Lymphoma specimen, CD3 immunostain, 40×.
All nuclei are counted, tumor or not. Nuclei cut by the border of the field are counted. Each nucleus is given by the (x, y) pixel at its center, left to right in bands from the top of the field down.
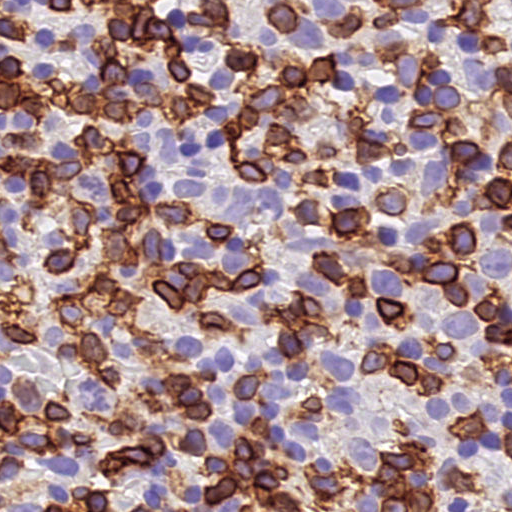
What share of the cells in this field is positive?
48% (130 positive).
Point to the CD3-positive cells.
(6, 27) (60, 3) (108, 47) (118, 29) (124, 9) (140, 22) (158, 30) (199, 19) (215, 10) (240, 59)
(282, 17) (344, 26) (385, 19) (401, 2) (470, 12) (492, 44) (8, 94) (10, 67) (31, 104) (56, 84)
(60, 99) (83, 103) (113, 71) (114, 109) (115, 92) (148, 93) (178, 70) (181, 108) (198, 94) (248, 117)
(293, 76) (320, 69) (354, 124) (426, 119) (455, 126) (504, 78) (507, 104) (10, 140) (39, 182) (67, 169)
(93, 137) (107, 147) (118, 188) (129, 163) (232, 129) (250, 171) (275, 134) (295, 156) (315, 177) (327, 151)
(367, 150) (463, 150) (466, 174) (498, 191) (506, 156) (80, 219) (115, 245) (128, 213) (151, 243) (172, 213)
(218, 231) (306, 212) (345, 221) (392, 203) (462, 239) (506, 222) (23, 292) (59, 260) (104, 283) (116, 306)
(168, 293) (187, 268) (194, 287) (211, 319) (220, 280) (248, 277) (310, 306) (326, 266) (357, 287) (388, 308)
(417, 261) (441, 272) (454, 292) (484, 310) (505, 313) (19, 334) (67, 352) (92, 348) (109, 375) (181, 381)
(289, 344) (311, 332) (373, 361) (403, 371) (431, 383) (443, 350) (492, 332) (7, 417) (26, 394) (56, 411)
(81, 439) (115, 426) (130, 422) (152, 444) (189, 395) (193, 443) (198, 411) (245, 386) (312, 403) (400, 427)
(467, 426) (507, 444) (54, 508) (80, 492) (96, 502) (136, 454) (139, 509) (215, 464) (220, 489) (242, 448)
(242, 468) (266, 480) (281, 472) (325, 484) (378, 490) (386, 473) (393, 505) (399, 460) (419, 501) (461, 480)